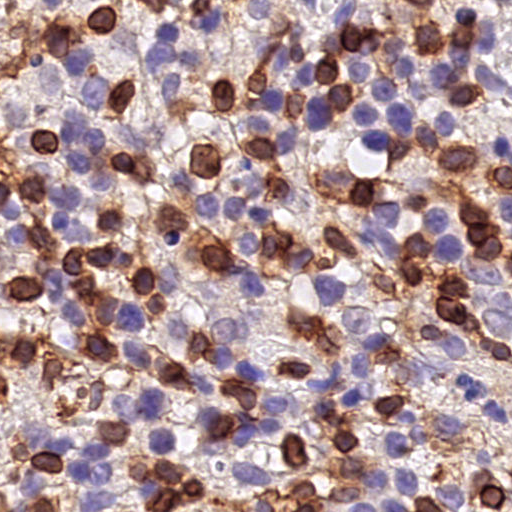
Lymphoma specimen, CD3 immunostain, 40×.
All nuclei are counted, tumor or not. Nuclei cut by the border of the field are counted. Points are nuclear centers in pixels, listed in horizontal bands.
Positive:
(58, 41), (101, 20), (153, 4), (199, 6), (296, 52), (351, 38), (428, 38), (465, 15), (121, 95), (223, 95)
(257, 82), (294, 103), (326, 69), (340, 96), (461, 96), (33, 188), (44, 141), (122, 162), (204, 160), (259, 148)
(276, 186), (361, 191), (456, 158), (504, 177), (3, 193), (109, 221), (269, 245), (338, 241), (417, 245), (471, 211)
(481, 231), (489, 248), (25, 288), (72, 260), (85, 288), (99, 256), (106, 309), (143, 279), (156, 302), (215, 258)
(299, 259), (383, 282), (411, 272), (450, 311), (453, 287), (22, 350), (51, 368), (100, 346), (164, 370), (197, 343)
(293, 369), (430, 331), (3, 390), (114, 431), (220, 427), (241, 394), (344, 440), (389, 404), (46, 461), (139, 471)
(165, 500), (167, 471), (192, 486), (264, 506), (293, 451), (303, 489), (304, 508), (343, 495), (425, 505), (491, 496)
46% of the counted nuclei are positive (70 positive).